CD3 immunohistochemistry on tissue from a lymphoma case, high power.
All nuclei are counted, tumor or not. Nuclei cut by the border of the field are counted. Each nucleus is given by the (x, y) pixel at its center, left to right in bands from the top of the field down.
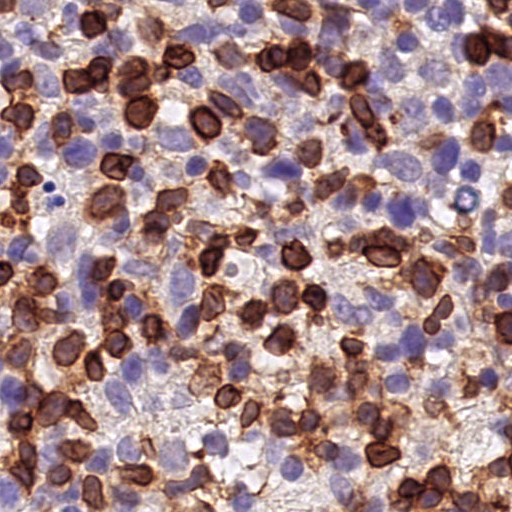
52% of the counted nuclei are positive (94 of 182).
Positive:
(7, 6) (98, 18) (177, 56) (215, 4) (275, 56) (292, 8) (299, 54) (476, 49) (494, 41) (498, 6)
(18, 81) (18, 115) (76, 80) (99, 68) (133, 67) (133, 87) (140, 112) (160, 74) (205, 122) (225, 104)
(311, 83) (346, 71) (360, 110) (27, 175) (115, 164) (218, 176) (260, 131) (309, 152) (330, 182) (359, 186)
(377, 135) (482, 135) (20, 204) (106, 202) (156, 221) (171, 199) (219, 240) (246, 236) (294, 255) (296, 207)
(335, 249) (381, 255) (465, 242) (507, 197) (5, 271) (24, 315) (46, 284) (55, 316) (103, 268) (209, 260)
(212, 302) (252, 311) (285, 295) (314, 297) (424, 277) (438, 315) (497, 278) (19, 352) (68, 348) (93, 365)
(116, 342) (152, 327) (204, 378) (280, 339) (322, 377) (351, 346) (358, 380) (503, 327) (20, 421) (50, 409)
(81, 415) (228, 396) (249, 412) (283, 422) (309, 420) (367, 412) (383, 428) (434, 407) (470, 387) (508, 431)
(23, 476) (27, 453) (59, 474) (76, 449) (92, 491) (137, 474) (188, 481) (327, 449) (381, 453) (410, 488)
(430, 498) (439, 476) (464, 500) (499, 467)
Negative:
(4, 48) (24, 32) (32, 6) (48, 50) (68, 17) (120, 39) (150, 29) (191, 33) (230, 55) (249, 11)
(367, 3) (406, 41) (414, 5) (444, 15) (10, 66) (46, 80) (62, 124) (85, 124) (190, 77) (234, 89)
(393, 69) (411, 107) (434, 72) (443, 110) (470, 107) (474, 85) (498, 76) (5, 145) (40, 132) (48, 186)
(79, 152) (112, 140) (136, 173) (174, 137) (195, 165) (241, 179) (284, 169) (356, 143) (403, 165) (445, 155)
(470, 170) (503, 144) (18, 246) (57, 199) (121, 221) (265, 250) (371, 201) (401, 211) (444, 248) (465, 199)
(488, 229) (505, 244) (62, 300) (83, 267) (89, 295) (125, 298) (142, 268) (181, 282) (231, 269) (341, 307)
(362, 315) (378, 299) (465, 270) (504, 300) (131, 366) (187, 322) (213, 342) (232, 350) (239, 371) (387, 352)
(397, 383) (412, 341) (444, 340) (487, 377) (11, 390) (118, 395) (215, 443) (7, 491) (69, 494) (71, 509)
(99, 462) (128, 450) (174, 456) (241, 497) (272, 452) (290, 467) (341, 489) (346, 459)